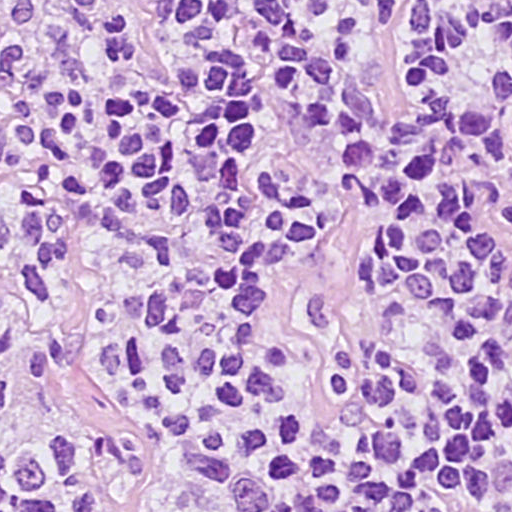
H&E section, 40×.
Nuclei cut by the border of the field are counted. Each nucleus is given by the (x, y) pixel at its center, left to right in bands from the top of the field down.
Nuclei:
(9, 57), (22, 11), (81, 19), (84, 2), (115, 24), (118, 48), (163, 8), (187, 9), (190, 39), (202, 31)
(217, 8), (225, 57), (261, 40), (269, 10), (288, 27), (292, 53), (305, 34), (316, 6), (340, 50), (345, 25)
(384, 9), (418, 48), (419, 16), (434, 63), (438, 38), (452, 38), (456, 24), (472, 17), (487, 17), (504, 29)
(21, 107), (33, 79), (53, 97), (67, 123), (73, 97), (87, 115), (117, 106), (140, 96), (163, 105), (187, 77)
(212, 111), (215, 77), (235, 110), (238, 84), (255, 102), (284, 75), (316, 114), (318, 70), (348, 123), (356, 103)
(415, 75), (428, 95), (433, 111), (449, 122), (474, 122), (501, 84), (12, 158), (24, 133), (42, 171), (51, 143)
(72, 185), (97, 156), (111, 173), (113, 128), (129, 143), (144, 166), (153, 133), (154, 186), (165, 157), (203, 164)
(207, 135), (228, 174), (240, 136), (266, 184), (357, 153), (359, 188), (392, 190), (403, 128), (419, 165), (474, 157)
(487, 188), (494, 144), (3, 233), (28, 198), (41, 238), (53, 219), (110, 219), (124, 200), (152, 204), (160, 248)
(178, 199), (212, 215), (229, 240), (232, 216), (245, 201), (252, 253), (274, 220), (275, 251), (298, 201), (300, 231)
(320, 219), (380, 244), (394, 235), (409, 206), (427, 240), (446, 201), (462, 221), (467, 195), (480, 245), (506, 212)
(34, 281), (100, 315), (130, 259), (133, 305), (155, 308), (175, 286), (192, 298), (197, 275), (225, 277), (248, 299)
(249, 275), (315, 304), (366, 272), (386, 274), (393, 309), (405, 262), (419, 285), (436, 266), (442, 304), (462, 278)
(486, 308), (495, 266), (508, 314), (5, 339), (37, 363), (55, 351), (72, 346), (110, 358), (132, 356), (138, 383)
(170, 326), (170, 356), (173, 382), (205, 361), (206, 328), (231, 363), (242, 332), (258, 382), (275, 356), (338, 383)
(342, 359), (366, 347), (382, 359), (405, 380), (437, 356), (463, 330), (477, 370), (494, 352), (1, 392), (97, 445)
(128, 445), (151, 401), (151, 431), (176, 423), (207, 412), (212, 440), (228, 394), (252, 440), (288, 428), (324, 440)
(352, 414), (362, 444), (366, 386), (383, 390), (386, 446), (389, 421), (431, 426), (442, 392), (456, 447), (458, 417)
(478, 394), (482, 427), (504, 413), (1, 460), (1, 492), (13, 499), (29, 473), (35, 505), (62, 453), (71, 479)
(82, 502), (114, 450), (134, 463), (207, 465), (249, 496), (281, 466), (282, 507), (308, 503), (321, 466), (328, 491)
(358, 470), (372, 490), (400, 501), (406, 478), (426, 460), (448, 476), (475, 481), (476, 451), (501, 474)
The field holds 209 nuclei.